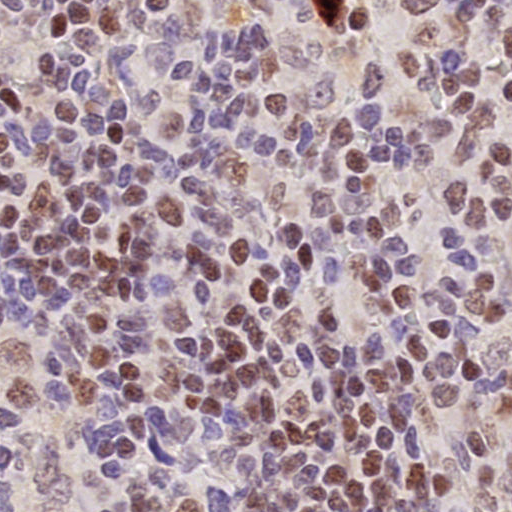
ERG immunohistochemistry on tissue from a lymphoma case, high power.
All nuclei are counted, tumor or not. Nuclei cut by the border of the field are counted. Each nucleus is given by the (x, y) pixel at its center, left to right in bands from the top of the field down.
Positive:
(13, 4), (46, 63), (47, 4), (58, 24), (76, 58), (78, 12), (84, 39), (108, 20), (122, 52), (135, 17)
(156, 4), (159, 55), (171, 26), (210, 46), (228, 43), (242, 46), (257, 37), (292, 55), (304, 16), (314, 50)
(329, 10), (357, 18), (408, 62), (417, 5), (426, 35), (465, 10), (478, 2), (494, 15), (507, 42), (1, 109)
(10, 99), (62, 76), (66, 110), (92, 107), (92, 124), (98, 92), (117, 110), (149, 102), (174, 125), (180, 69)
(202, 82), (220, 91), (222, 69), (236, 103), (242, 77), (251, 104), (268, 66), (275, 104), (319, 95), (368, 115)
(371, 79), (425, 83), (450, 84), (463, 101), (470, 74), (483, 113), (508, 91), (3, 142), (3, 182), (6, 160)
(18, 184), (40, 153), (53, 165), (66, 134), (66, 172), (88, 157), (105, 156), (105, 176), (114, 132), (143, 174)
(186, 160), (192, 184), (214, 149), (235, 170), (283, 156), (292, 128), (328, 164), (341, 132), (353, 184), (355, 161)
(369, 181), (379, 152), (393, 135), (413, 136), (422, 156), (437, 128), (467, 144), (486, 169), (499, 153), (500, 183)
(9, 215), (9, 244), (27, 227), (40, 198), (43, 243), (55, 206), (61, 242), (68, 224), (74, 197), (81, 234)
(91, 214), (96, 193), (123, 236), (133, 194), (136, 223), (139, 249), (169, 212), (193, 253), (201, 239), (213, 215)
(238, 251), (277, 196), (292, 235), (321, 204), (321, 238), (336, 222), (354, 202), (355, 226), (374, 227), (390, 215)
(394, 245), (409, 198), (450, 237), (455, 195), (475, 213), (482, 244), (500, 208), (0, 317), (1, 303), (21, 264)
(39, 266), (46, 285), (58, 266), (78, 256), (78, 281), (104, 261), (108, 283), (123, 288), (133, 266), (140, 290)
(176, 318), (201, 291), (210, 268), (235, 315), (258, 289), (264, 313), (268, 272), (281, 296), (305, 256), (327, 318)
(357, 263), (370, 280), (381, 267), (402, 295), (407, 264), (410, 317), (439, 301), (450, 285), (474, 302), (484, 280)
(494, 312), (14, 353), (40, 322), (52, 363), (64, 349), (75, 332), (96, 322), (98, 355), (109, 378), (128, 342)
(128, 370), (132, 323), (170, 376), (186, 345), (192, 383), (206, 347), (215, 366), (223, 336), (235, 350), (248, 374)
(253, 333), (268, 371), (273, 350), (288, 325), (289, 367), (303, 352), (326, 355), (337, 380), (348, 357), (373, 347)
(373, 375), (403, 370), (416, 347), (428, 371), (440, 328), (445, 364), (460, 349), (470, 370), (494, 356), (8, 418)
(21, 393), (27, 440), (83, 386), (124, 446), (132, 392), (135, 425), (162, 393), (180, 425), (192, 401), (210, 406)
(230, 388), (244, 439), (252, 406), (266, 405), (278, 439), (291, 431), (297, 406), (310, 432), (317, 390), (324, 440)
(342, 404), (348, 427), (354, 386), (357, 444), (366, 414), (382, 387), (384, 438), (396, 417), (445, 395), (475, 443)
(4, 456), (4, 496), (47, 466), (62, 489), (90, 477), (105, 448), (136, 491), (160, 477), (189, 462), (189, 506)
(227, 454), (245, 465), (256, 499), (270, 462), (287, 499), (293, 461), (308, 473), (314, 492), (334, 475), (337, 502)
(353, 488), (358, 501), (372, 462), (374, 509), (380, 491), (392, 469), (401, 505), (417, 480), (440, 484), (485, 473)
Negative:
(62, 49), (450, 60), (80, 80), (196, 122), (220, 119), (17, 137), (40, 131), (123, 174), (151, 150), (170, 169)
(244, 136), (265, 144), (304, 136), (401, 157), (259, 251), (8, 282), (15, 309), (27, 288), (58, 299), (161, 283)
(289, 271), (329, 270), (463, 258), (398, 326), (463, 328), (498, 381), (57, 392), (90, 437), (105, 408), (109, 429)
(158, 419), (209, 429), (233, 417), (406, 401), (411, 441), (481, 386), (111, 468), (159, 451), (217, 499), (460, 454)
87% of the counted nuclei are positive (260 of 300).